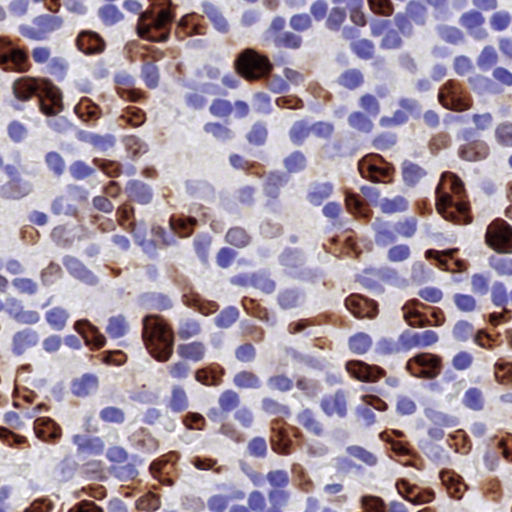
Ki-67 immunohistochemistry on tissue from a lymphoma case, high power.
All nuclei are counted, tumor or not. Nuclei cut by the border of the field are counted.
Ki-67-positive nuclei: about 34% of roughly 290 counted